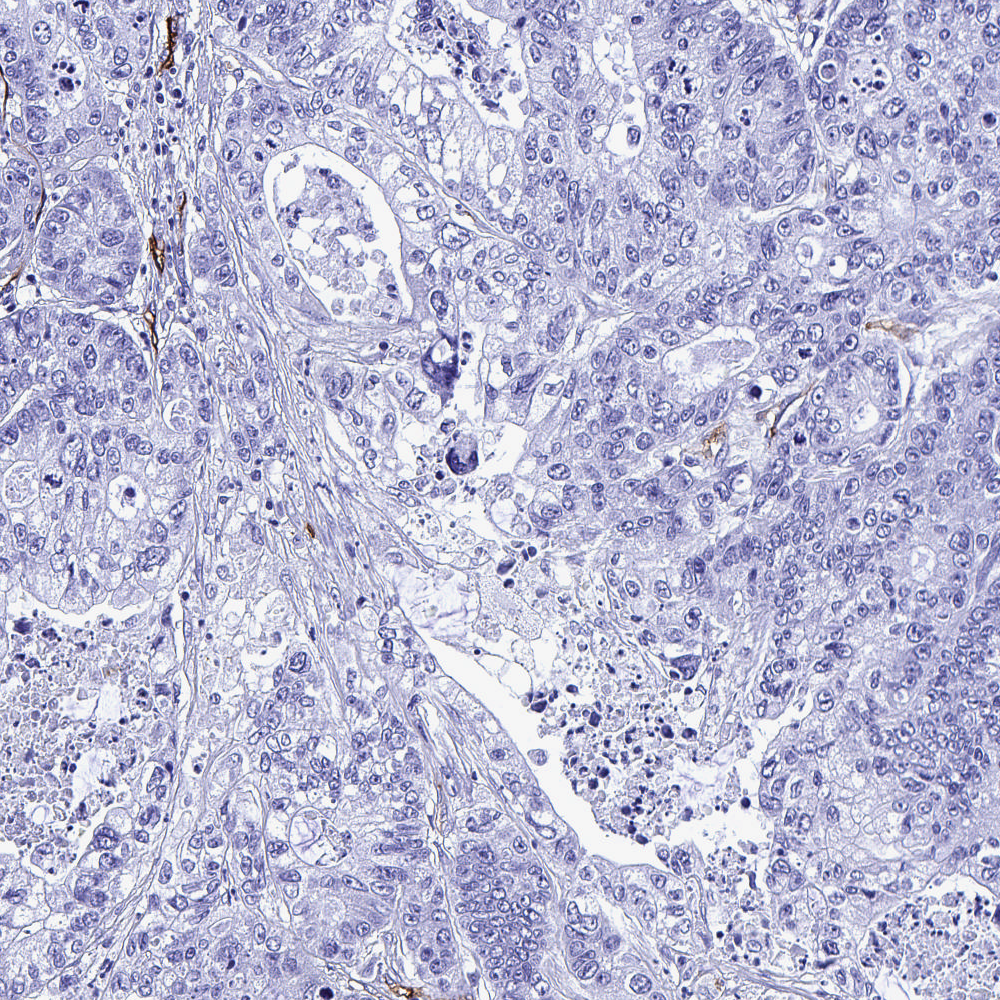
Colorectal carcinoma stained for CD34.
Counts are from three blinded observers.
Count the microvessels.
About 8 (median of the three counts; range 3 to 18).
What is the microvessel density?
About 30 per mm².